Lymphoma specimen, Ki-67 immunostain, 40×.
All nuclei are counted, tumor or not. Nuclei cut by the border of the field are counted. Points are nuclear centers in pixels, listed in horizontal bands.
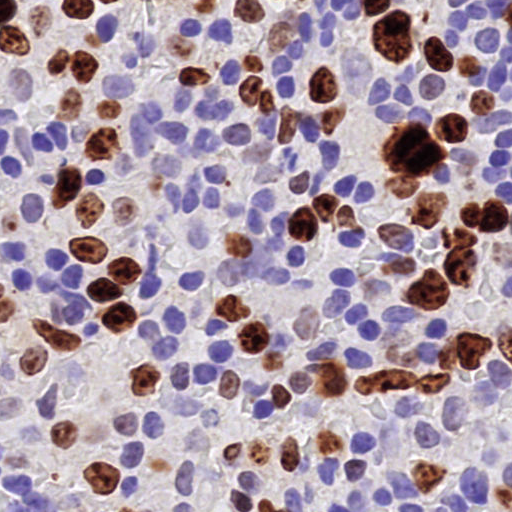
Positive:
(6, 9) (13, 41) (40, 21) (59, 61) (78, 8) (92, 39) (107, 0) (179, 46) (205, 5) (248, 9)
(252, 63) (279, 36) (375, 6) (393, 36) (437, 55) (508, 14) (69, 106) (83, 66) (108, 109) (194, 76)
(250, 89) (265, 102) (287, 124) (322, 86) (332, 118) (467, 66) (481, 102) (66, 187) (101, 144) (299, 183)
(402, 186) (411, 150) (451, 128) (10, 222) (88, 249) (89, 209) (123, 210) (237, 245) (303, 224) (324, 206)
(346, 217) (396, 237) (428, 208) (457, 238) (469, 214) (492, 216) (5, 310) (103, 290) (118, 317) (124, 270)
(231, 309) (374, 289) (399, 266) (429, 291) (459, 265) (34, 359) (57, 336) (144, 380) (253, 337) (272, 361)
(299, 382) (307, 324) (331, 379) (385, 381) (394, 338) (402, 357) (434, 382) (447, 354) (471, 348) (506, 343)
(64, 434) (126, 423) (229, 384) (280, 396) (328, 442) (17, 461) (102, 477) (159, 465) (232, 450) (240, 500)
(258, 451) (265, 505) (289, 453) (428, 475) (502, 494)
38% of the counted nuclei are positive (85 positive).